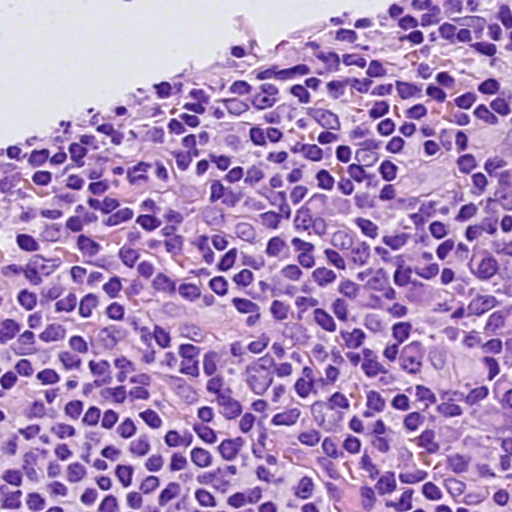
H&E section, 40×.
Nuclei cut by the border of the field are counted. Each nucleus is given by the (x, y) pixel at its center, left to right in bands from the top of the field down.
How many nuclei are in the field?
The field holds 355 nuclei.
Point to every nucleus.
(237, 52); (311, 45); (329, 61); (335, 20); (345, 35); (354, 59); (362, 23); (394, 10); (406, 21); (411, 57)
(415, 36); (420, 3); (425, 50); (428, 19); (434, 8); (446, 30); (452, 5); (464, 34); (470, 20); (472, 4)
(485, 47); (493, 31); (505, 16); (63, 123); (121, 110); (162, 88); (175, 126); (189, 119); (193, 107); (199, 95)
(217, 112); (235, 105); (239, 86); (262, 101); (266, 72); (268, 89); (272, 118); (292, 71); (300, 92); (302, 123)
(313, 81); (324, 118); (334, 88); (360, 83); (375, 69); (378, 109); (381, 89); (385, 126); (406, 89); (416, 111)
(423, 70); (436, 94); (444, 78); (448, 110); (460, 118); (464, 100); (484, 114); (489, 86); (500, 106); (6, 167)
(10, 181); (12, 151); (38, 156); (41, 176); (57, 157); (74, 181); (76, 151); (87, 139); (95, 173); (98, 187)
(104, 128); (116, 135); (117, 170); (138, 172); (153, 134); (161, 171); (182, 159); (189, 140); (202, 137); (202, 166)
(216, 191); (222, 161); (234, 174); (253, 174); (257, 135); (273, 134); (275, 180); (278, 156); (294, 175); (296, 146)
(310, 151); (324, 179); (325, 138); (338, 170); (344, 153); (346, 185); (356, 172); (359, 131); (366, 156); (371, 142)
(387, 171); (394, 144); (407, 128); (426, 130); (430, 146); (445, 138); (461, 139); (466, 162); (479, 179); (494, 164)
(505, 189); (27, 214); (27, 242); (50, 232); (51, 213); (65, 197); (66, 254); (74, 223); (87, 244); (89, 216)
(93, 203); (109, 204); (119, 216); (128, 255); (147, 220); (149, 205); (167, 230); (172, 217); (174, 243); (201, 241)
(209, 255); (212, 215); (218, 242); (231, 197); (245, 231); (253, 204); (270, 218); (271, 195); (273, 245); (284, 211)
(297, 193); (301, 244); (302, 218); (318, 226); (342, 239); (359, 253); (364, 200); (366, 226); (381, 252); (387, 192)
(396, 240); (406, 202); (418, 220); (421, 238); (426, 255); (428, 210); (436, 229); (444, 248); (461, 248); (465, 210)
(473, 231); (489, 224); (505, 223); (506, 248); (12, 269); (26, 299); (32, 275); (35, 319); (44, 264); (54, 291)
(66, 303); (78, 275); (87, 304); (93, 276); (112, 286); (115, 310); (135, 287); (144, 268); (163, 282); (179, 258)
(188, 291); (200, 272); (208, 299); (217, 284); (227, 261); (243, 276); (244, 305); (252, 263); (252, 319); (278, 309)
(291, 271); (304, 303); (305, 260); (323, 275); (323, 319); (335, 258); (341, 308); (350, 288); (365, 273); (378, 280)
(389, 293); (397, 309); (402, 275); (427, 270); (446, 275); (457, 312); (480, 304); (486, 266); (7, 379); (8, 328)
(23, 367); (26, 337); (48, 376); (52, 332); (69, 359); (78, 343); (99, 366); (102, 380); (111, 335); (120, 376)
(123, 364); (133, 322); (140, 379); (145, 335); (149, 353); (160, 336); (168, 359); (188, 350); (191, 332); (191, 368)
(209, 362); (214, 383); (236, 348); (259, 343); (260, 373); (277, 349); (282, 369); (296, 333); (319, 353); (331, 373)
(337, 356); (352, 357); (353, 338); (366, 351); (372, 368); (373, 322); (390, 351); (400, 330); (412, 357); (437, 356)
(451, 331); (471, 337); (492, 344); (492, 366); (494, 321); (1, 415); (10, 444); (29, 430); (35, 409); (43, 438)
(50, 395); (63, 429); (71, 384); (73, 409); (86, 388); (91, 415); (93, 436); (109, 418); (114, 392); (127, 427)
(138, 392); (139, 446); (150, 417); (173, 439); (181, 389); (203, 431); (205, 413); (228, 405); (229, 447); (246, 421)
(258, 405); (262, 433); (277, 392); (286, 417); (304, 384); (309, 436); (325, 415); (340, 400); (350, 444); (355, 425)
(374, 400); (378, 426); (382, 443); (400, 401); (412, 420); (424, 394); (428, 440); (449, 410); (452, 395); (476, 395)
(507, 398); (508, 443); (12, 476); (12, 499); (30, 457); (30, 472); (34, 501); (42, 451); (53, 468); (54, 509)
(58, 487); (62, 451); (75, 471); (86, 451); (89, 495); (100, 464); (104, 482); (108, 504); (110, 452); (124, 473)
(133, 499); (149, 484); (154, 463); (169, 493); (177, 461); (200, 456); (204, 497); (215, 478); (231, 469); (235, 499)
(255, 450); (255, 495); (262, 473); (267, 507); (270, 459); (303, 488); (309, 508); (327, 465); (329, 448); (333, 491)
(367, 497); (369, 465); (386, 482); (404, 500); (411, 476); (424, 458); (431, 492); (441, 508); (454, 487); (457, 463)
(461, 509); (475, 497); (484, 469); (501, 496); (504, 459)